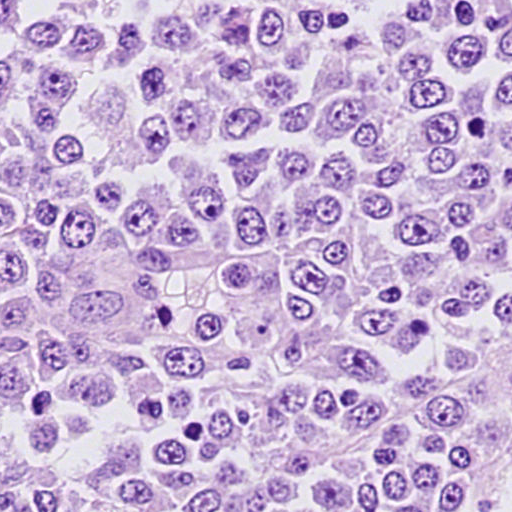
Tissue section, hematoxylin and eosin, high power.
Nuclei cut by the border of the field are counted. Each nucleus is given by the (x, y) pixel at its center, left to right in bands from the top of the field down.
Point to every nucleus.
(7, 12); (43, 33); (85, 39); (128, 35); (173, 31); (205, 13); (231, 15); (236, 34); (269, 27); (293, 58)
(311, 19); (336, 19); (351, 42); (393, 33); (420, 11); (464, 12); (464, 51); (496, 22); (506, 43); (3, 73)
(44, 119); (54, 82); (106, 105); (152, 83); (185, 115); (236, 69); (242, 120); (274, 89); (296, 117); (345, 113)
(414, 65); (426, 93); (441, 127); (476, 127); (505, 89); (13, 172); (41, 173); (67, 148); (154, 132); (244, 172)
(294, 165); (338, 173); (365, 135); (390, 173); (441, 159); (473, 176); (508, 173); (5, 213); (34, 236); (45, 212)
(77, 228); (108, 193); (140, 218); (182, 231); (207, 202); (250, 226); (280, 222); (303, 215); (327, 209); (335, 252)
(377, 205); (418, 229); (459, 247); (460, 213); (496, 248); (9, 266); (12, 315); (48, 285); (95, 305); (145, 288)
(152, 259); (164, 315); (236, 274); (300, 306); (309, 277); (388, 294); (420, 264); (453, 307); (475, 293); (504, 307)
(11, 383); (12, 343); (52, 353); (81, 352); (127, 364); (183, 361); (208, 325); (238, 362); (293, 353); (358, 363)
(377, 321); (418, 326); (455, 359); (40, 401); (43, 437); (90, 389); (150, 408); (179, 398); (192, 430); (220, 424)
(242, 416); (275, 416); (293, 397); (324, 403); (348, 396); (366, 413); (395, 433); (421, 385); (434, 442); (444, 410)
(5, 499); (44, 501); (135, 491); (171, 452); (186, 477); (204, 501); (209, 449); (227, 473); (255, 503); (277, 489)
(297, 464); (327, 493); (367, 497); (384, 454); (393, 484); (408, 509); (425, 475); (450, 496); (459, 455); (483, 505)
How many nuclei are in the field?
The field holds 130 nuclei.